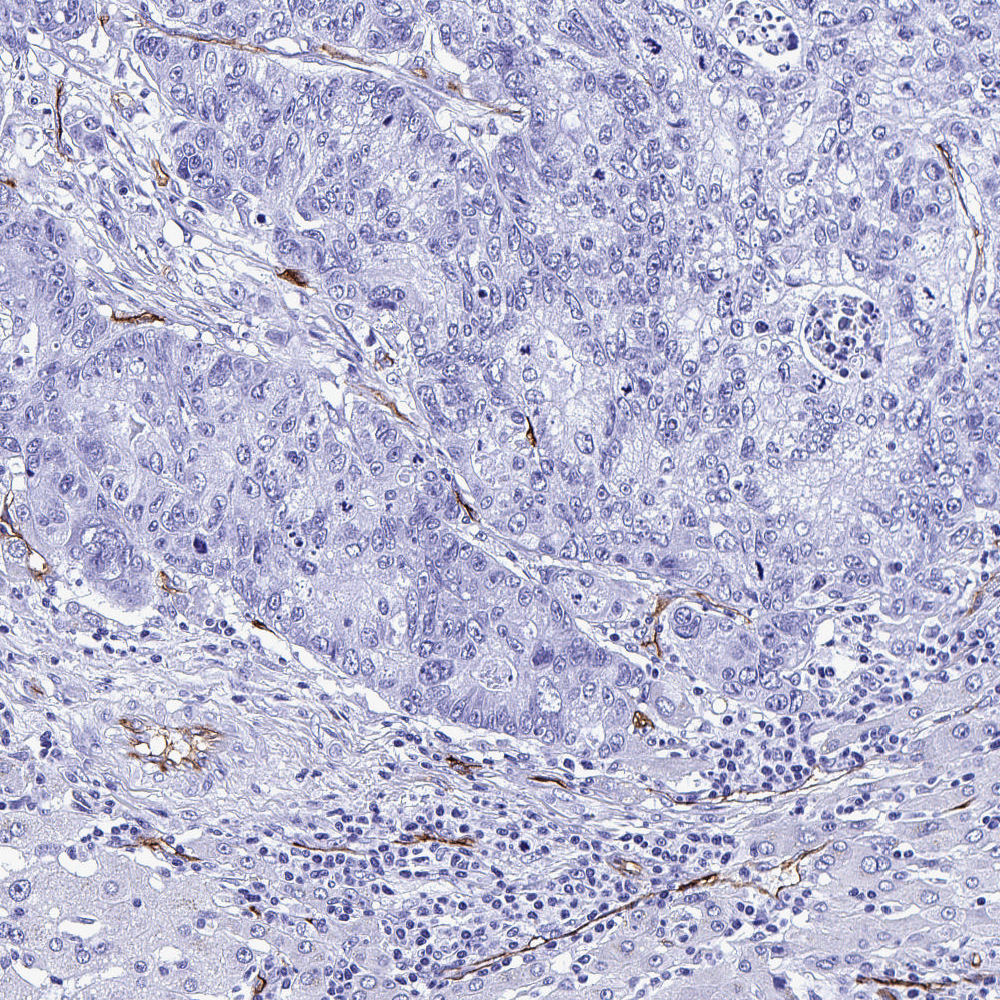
Colorectal carcinoma stained for CD34.
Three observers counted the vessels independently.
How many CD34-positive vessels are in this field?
About 34 (median of the three counts; range 24 to 40).
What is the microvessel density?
About 140 per mm².